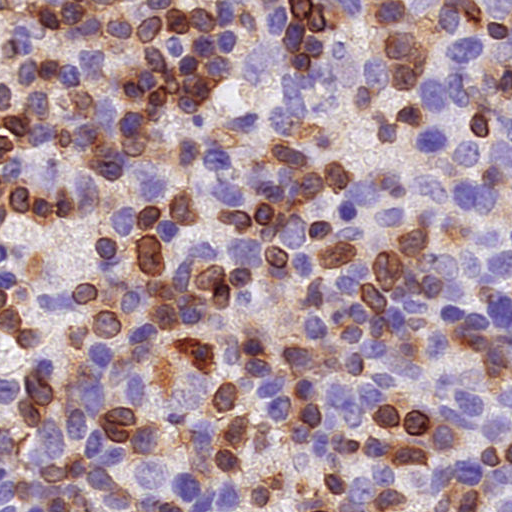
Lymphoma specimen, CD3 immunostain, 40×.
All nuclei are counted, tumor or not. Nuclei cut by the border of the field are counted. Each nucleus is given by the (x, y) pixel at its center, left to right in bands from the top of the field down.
52% of the counted nuclei are positive (129 of 247).
Positive:
(21, 40) (47, 18) (71, 12) (89, 26) (119, 28) (148, 28) (155, 59) (158, 3) (176, 21) (201, 20)
(203, 46) (223, 12) (226, 41) (247, 21) (293, 36) (300, 7) (300, 60) (316, 18) (389, 11) (398, 44)
(417, 57) (469, 9) (497, 30) (4, 96) (16, 123) (37, 104) (48, 68) (80, 99) (131, 123) (132, 89)
(146, 80) (158, 96) (187, 65) (187, 103) (201, 88) (216, 66) (363, 98) (403, 77) (409, 116) (479, 125)
(506, 81) (5, 142) (64, 137) (84, 136) (108, 169) (132, 147) (188, 151) (270, 191) (288, 162) (311, 184)
(322, 140) (336, 176) (387, 133) (392, 187) (491, 176) (1, 213) (19, 198) (42, 207) (62, 208) (105, 247)
(147, 217) (149, 255) (182, 209) (235, 219) (263, 213) (271, 228) (275, 255) (319, 229) (335, 254) (413, 242)
(2, 297) (84, 293) (158, 289) (165, 315) (189, 299) (208, 277) (221, 295) (240, 276) (313, 292) (372, 298)
(387, 268) (411, 282) (432, 285) (9, 321) (29, 338) (77, 337) (105, 324) (195, 352) (253, 347) (257, 366)
(296, 359) (351, 334) (354, 364) (407, 348) (416, 323) (476, 342) (495, 362) (28, 413) (38, 389) (113, 432)
(120, 416) (144, 439) (176, 417) (224, 397) (235, 429) (299, 433) (304, 389) (310, 414) (343, 444) (386, 416)
(415, 422) (442, 437) (23, 491) (53, 473) (57, 505) (78, 467) (79, 501) (117, 499) (170, 507) (224, 460)
(258, 496) (309, 504) (334, 483) (387, 498) (408, 455) (442, 504) (468, 501) (489, 455) (508, 452)
Negative:
(35, 27) (71, 32) (91, 62) (174, 46) (276, 20) (313, 46) (350, 5) (449, 17) (464, 49) (27, 71)
(68, 75) (105, 113) (243, 121) (280, 120) (289, 86) (297, 107) (307, 81) (375, 73) (432, 95) (456, 90)
(506, 124) (11, 169) (41, 133) (151, 188) (216, 159) (292, 191) (429, 188) (430, 140) (445, 166) (466, 153)
(1, 252) (86, 194) (123, 220) (166, 230) (202, 251) (226, 193) (244, 251) (292, 233) (346, 210) (349, 233)
(363, 193) (388, 216) (425, 218) (464, 194) (485, 198) (489, 238) (7, 279) (54, 303) (129, 302) (182, 275)
(190, 315) (243, 297) (277, 272) (301, 263) (345, 283) (358, 270) (358, 313) (394, 317) (398, 294) (414, 306)
(424, 262) (445, 267) (450, 313) (468, 263) (500, 310) (501, 263) (45, 366) (100, 354) (140, 353) (142, 333)
(231, 350) (314, 328) (372, 348) (376, 326) (382, 379) (399, 365) (435, 344) (470, 325) (5, 442) (7, 389)
(50, 439) (76, 425) (91, 396) (94, 443) (135, 390) (189, 390) (203, 432) (270, 386) (279, 407) (319, 443)
(330, 420) (338, 394) (352, 415) (369, 396) (375, 447) (454, 416) (469, 402) (490, 429) (505, 397) (5, 491)
(7, 508) (35, 509) (36, 488) (49, 492) (71, 490) (100, 479) (111, 457) (151, 474) (151, 503) (185, 486)
(204, 501) (227, 496) (334, 461) (361, 491) (382, 473) (440, 477) (468, 471) (499, 475)